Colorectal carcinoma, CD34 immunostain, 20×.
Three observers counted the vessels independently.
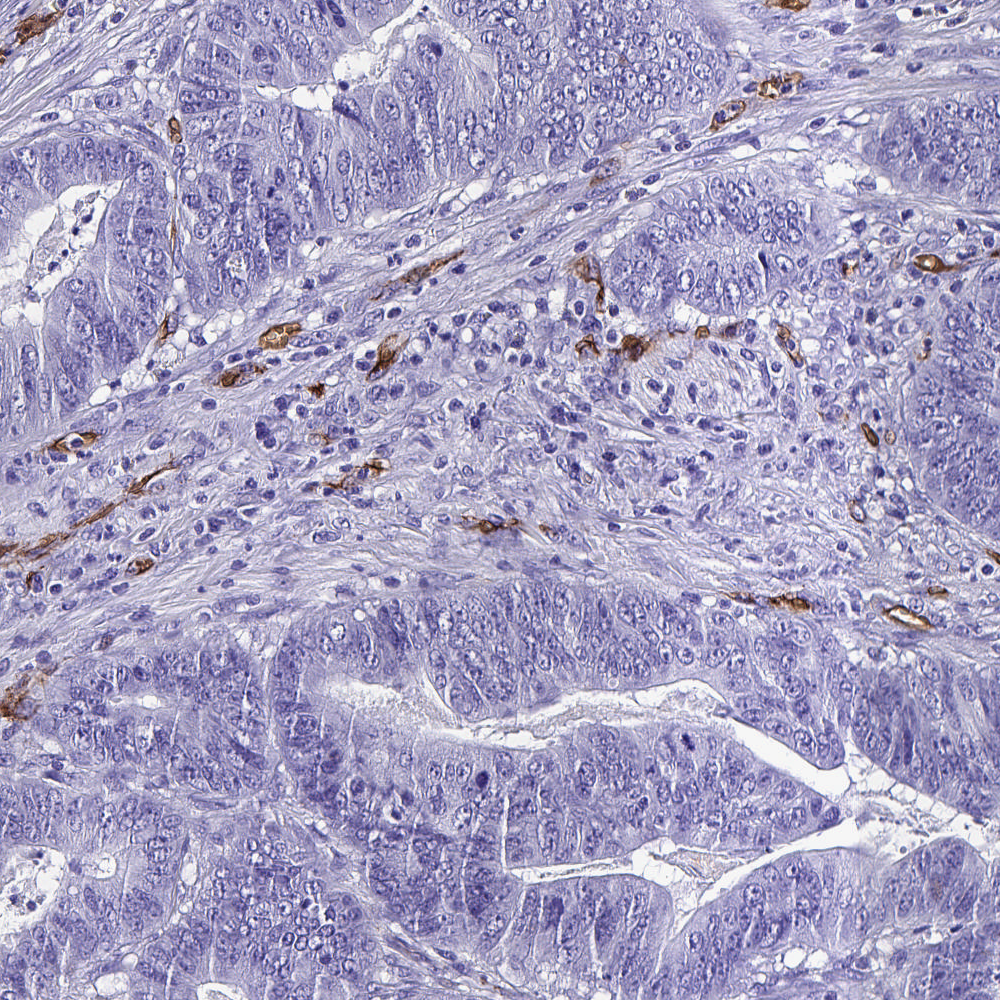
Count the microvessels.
About 32 (median of the three counts; range 17 to 32).
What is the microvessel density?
About 130 per mm².